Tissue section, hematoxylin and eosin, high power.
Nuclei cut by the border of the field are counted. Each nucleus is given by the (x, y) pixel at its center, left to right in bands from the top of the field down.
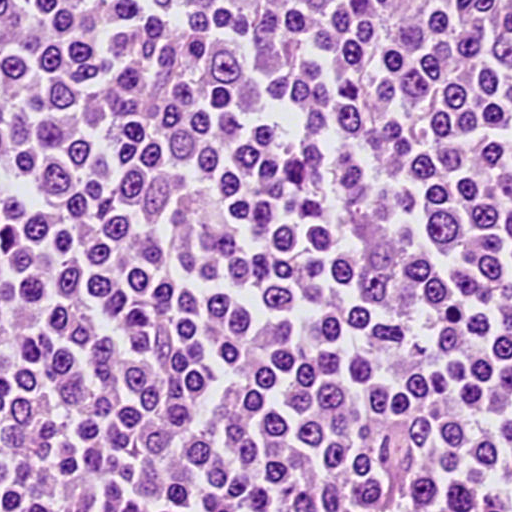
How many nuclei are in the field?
The field holds 229 nuclei.
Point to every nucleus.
(2, 5); (30, 43); (46, 4); (51, 58); (62, 18); (79, 51); (86, 21); (118, 42); (125, 8); (148, 46)
(152, 26); (161, 1); (166, 56); (196, 48); (198, 20); (220, 16); (241, 23); (268, 20); (294, 20); (317, 2)
(324, 40); (341, 18); (351, 51); (358, 4); (364, 31); (392, 60); (411, 35); (437, 21); (442, 49); (462, 2)
(468, 47); (482, 4); (501, 49); (508, 21); (13, 66); (36, 102); (60, 95); (83, 72); (120, 104); (127, 78)
(170, 115); (182, 93); (200, 121); (220, 97); (224, 66); (227, 122); (277, 86); (299, 90); (313, 70); (315, 121)
(320, 94); (348, 89); (349, 117); (384, 90); (413, 83); (430, 67); (440, 122); (454, 94); (467, 120); (487, 80)
(492, 113); (17, 130); (23, 160); (49, 132); (54, 178); (78, 150); (92, 188); (126, 152); (131, 183); (133, 130)
(150, 155); (181, 142); (207, 158); (229, 183); (246, 155); (264, 134); (267, 167); (277, 189); (294, 170); (311, 155)
(344, 156); (350, 176); (392, 128); (402, 146); (422, 164); (449, 158); (466, 186); (492, 152); (504, 182); (7, 238)
(13, 207); (37, 226); (64, 239); (76, 203); (98, 252); (104, 206); (116, 227); (152, 254); (156, 193); (225, 245)
(239, 209); (262, 214); (283, 238); (311, 208); (320, 238); (382, 253); (406, 200); (436, 193); (442, 227); (484, 215)
(491, 242); (509, 225); (6, 291); (20, 259); (31, 288); (58, 317); (68, 280); (98, 285); (114, 303); (136, 317)
(137, 279); (162, 292); (185, 259); (186, 300); (209, 269); (218, 304); (238, 267); (238, 319); (260, 266); (277, 296)
(282, 269); (314, 267); (342, 269); (358, 317); (376, 280); (416, 269); (434, 290); (452, 314); (463, 283); (489, 266)
(24, 378); (30, 350); (44, 341); (62, 360); (79, 333); (102, 349); (103, 372); (135, 378); (139, 341); (162, 343)
(178, 360); (185, 328); (193, 379); (195, 349); (228, 352); (264, 376); (282, 359); (284, 332); (306, 375); (327, 362)
(330, 328); (360, 368); (387, 332); (438, 382); (447, 337); (455, 369); (478, 323); (481, 370); (504, 346); (507, 378)
(3, 386); (12, 435); (20, 409); (48, 429); (73, 387); (86, 430); (102, 407); (121, 439); (129, 415); (149, 398)
(158, 440); (175, 387); (176, 415); (234, 432); (252, 399); (274, 423); (300, 400); (311, 432); (329, 396); (339, 424)
(363, 430); (378, 397); (399, 402); (417, 385); (419, 430); (451, 432); (471, 393); (508, 429); (10, 499); (23, 470)
(36, 508); (42, 450); (68, 464); (92, 458); (112, 461); (112, 491); (126, 471); (129, 507); (175, 492); (197, 451)
(210, 500); (217, 476); (238, 484); (248, 450); (258, 497); (274, 470); (301, 499); (331, 497); (333, 453); (362, 464)
(370, 491); (384, 449); (406, 459); (422, 489); (448, 460); (459, 498); (473, 475); (485, 451); (492, 503)